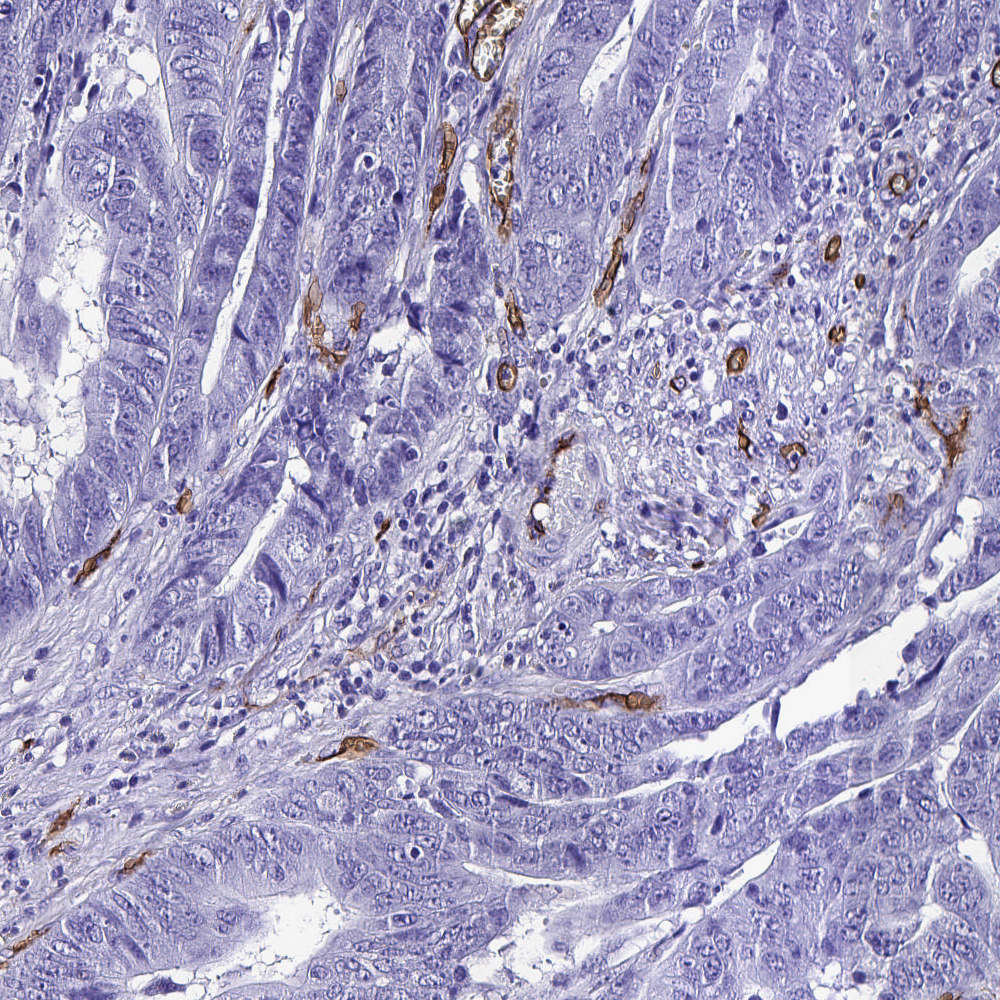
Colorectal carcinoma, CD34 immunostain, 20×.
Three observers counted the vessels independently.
The field holds about 33 CD34-positive vessels, or roughly 130 per mm². The observers' counts ran from 9 to 37.